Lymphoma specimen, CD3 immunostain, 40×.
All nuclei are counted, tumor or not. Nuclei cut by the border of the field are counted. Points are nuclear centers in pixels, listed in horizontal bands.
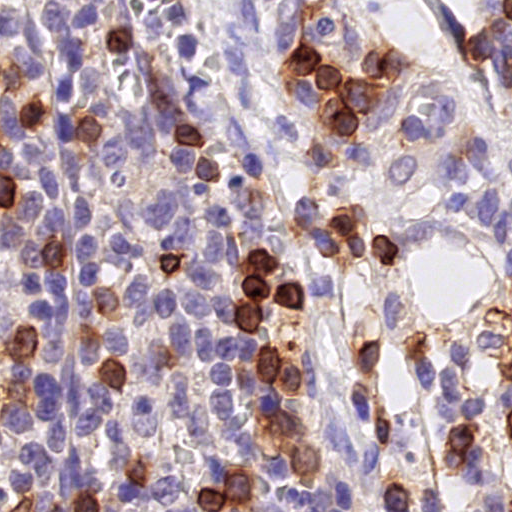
Positive:
(119, 39), (302, 60), (480, 45), (507, 8), (11, 78), (30, 114), (329, 77), (345, 121), (357, 96), (370, 65)
(390, 64), (6, 191), (88, 130), (186, 135), (206, 168), (53, 253), (341, 224), (356, 245), (384, 249), (105, 298)
(170, 262), (248, 316), (256, 285), (262, 261), (289, 294), (24, 342), (112, 373), (268, 364), (291, 375), (368, 357)
(285, 421), (381, 428), (460, 437), (509, 421), (86, 503), (136, 473), (211, 500), (237, 485), (395, 498), (430, 501)
(453, 459)
CD3-positive cells: 41 (26% of all counted)